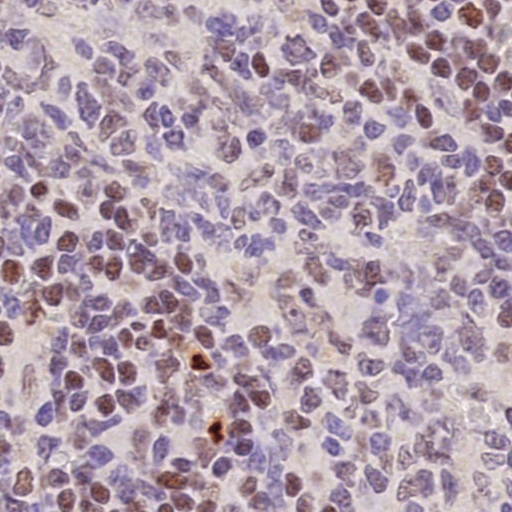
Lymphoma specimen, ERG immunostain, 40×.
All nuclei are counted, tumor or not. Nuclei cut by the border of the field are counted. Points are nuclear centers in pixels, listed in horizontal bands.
80% of the counted nuclei are positive (242 positive).
Positive:
(44, 10) (114, 48) (144, 8) (170, 14) (175, 59) (193, 14) (225, 48) (256, 20) (296, 49) (328, 6)
(348, 25) (365, 52) (367, 24) (377, 5) (396, 26) (415, 16) (417, 52) (435, 40) (470, 14) (474, 47)
(488, 62) (491, 8) (14, 106) (18, 80) (28, 125) (45, 65) (63, 86) (86, 104) (103, 65) (109, 124)
(117, 97) (123, 78) (150, 114) (157, 70) (210, 69) (226, 108) (240, 99) (259, 64) (279, 101) (288, 74)
(313, 90) (322, 117) (329, 65) (335, 94) (352, 111) (371, 91) (389, 88) (409, 96) (422, 115) (440, 67)
(445, 100) (465, 77) (470, 109) (480, 91) (502, 81) (27, 155) (38, 189) (57, 168) (71, 151) (76, 139)
(85, 172) (114, 190) (122, 143) (131, 165) (140, 181) (172, 136) (218, 181) (227, 146) (256, 176) (281, 148)
(286, 182) (303, 162) (309, 131) (311, 191) (346, 161) (369, 191) (383, 169) (426, 172) (443, 142) (450, 160)
(451, 189) (486, 182) (491, 132) (493, 164) (506, 179) (508, 142) (1, 244) (12, 240) (15, 193) (27, 223)
(65, 208) (67, 241) (87, 192) (95, 241) (114, 213) (114, 239) (132, 226) (148, 205) (149, 237) (166, 225)
(221, 237) (238, 216) (240, 241) (267, 202) (306, 235) (310, 248) (328, 210) (338, 201) (359, 217) (407, 196)
(439, 219) (464, 229) (484, 247) (495, 200) (10, 270) (31, 309) (42, 266) (52, 292) (65, 263) (71, 292)
(80, 317) (86, 282) (95, 262) (97, 300) (113, 267) (124, 310) (139, 258) (150, 304) (160, 270) (168, 299)
(183, 262) (183, 316) (184, 287) (286, 278) (292, 311) (307, 295) (315, 269) (356, 266) (373, 271) (380, 295)
(440, 299) (441, 264) (458, 285) (483, 276) (499, 286) (501, 262) (505, 313) (1, 366) (5, 333) (28, 383)
(56, 368) (72, 379) (78, 345) (98, 323) (103, 369) (124, 337) (127, 372) (137, 325) (144, 342) (158, 329)
(165, 368) (175, 339) (198, 362) (203, 335) (214, 380) (217, 357) (235, 345) (243, 379) (259, 335) (268, 351)
(285, 350) (301, 370) (335, 382) (338, 342) (371, 366) (377, 328) (408, 355) (431, 337) (431, 373) (460, 364)
(469, 332) (501, 352) (4, 446) (16, 427) (45, 445) (59, 406) (78, 400) (100, 425) (104, 403) (126, 400)
(140, 440) (161, 411) (178, 414) (189, 386) (215, 432) (238, 428) (242, 402) (243, 446) (259, 398) (282, 441)
(295, 419) (310, 399) (365, 391) (370, 418) (390, 416) (399, 406) (441, 429) (495, 439) (508, 414) (15, 504)
(23, 482) (58, 477) (65, 499) (82, 474) (99, 493) (127, 492) (149, 489) (164, 507) (171, 479) (180, 463)
(181, 500) (196, 479) (203, 451) (206, 506) (221, 466) (248, 486) (259, 501) (292, 485) (304, 502) (328, 508)
(340, 496) (345, 471) (374, 478) (386, 462) (404, 457) (414, 484) (429, 449) (447, 486) (481, 480) (491, 460)
(507, 484) (509, 458)